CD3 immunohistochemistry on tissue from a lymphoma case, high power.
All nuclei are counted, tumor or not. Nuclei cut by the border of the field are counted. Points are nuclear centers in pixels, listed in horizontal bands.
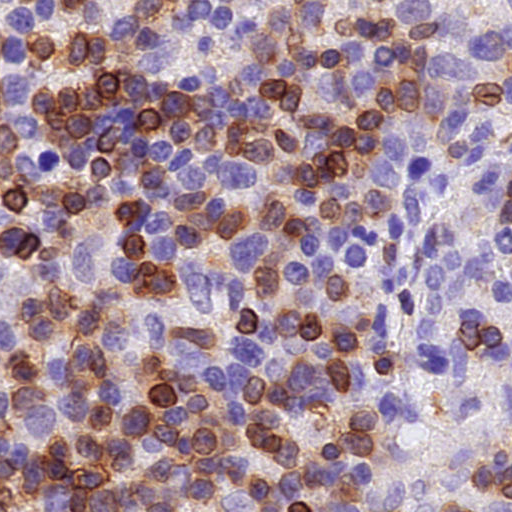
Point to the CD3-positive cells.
(42, 46); (72, 3); (77, 50); (96, 50); (146, 7); (147, 39); (264, 47); (279, 18); (307, 58); (311, 13)
(330, 58); (365, 28); (384, 29); (401, 49); (418, 59); (422, 30); (42, 102); (54, 119); (67, 99); (78, 125)
(89, 97); (108, 84); (134, 85); (149, 118); (156, 90); (175, 104); (281, 93); (286, 67); (318, 121); (369, 119)
(385, 100); (407, 95); (487, 92); (5, 168); (6, 140); (77, 158); (99, 168); (107, 140); (152, 177); (180, 131)
(205, 140); (235, 136); (258, 151); (285, 140); (306, 174); (319, 160); (337, 164); (342, 137); (365, 144); (509, 189)
(10, 240); (14, 199); (28, 245); (48, 252); (73, 202); (125, 211); (134, 246); (145, 208); (187, 236); (189, 200)
(199, 220); (232, 222); (273, 216); (294, 226); (329, 208); (353, 211); (376, 202); (389, 253); (505, 213); (31, 307)
(59, 302); (103, 299); (142, 276); (161, 282); (266, 281); (335, 288); (23, 370); (40, 327); (80, 356); (88, 321)
(97, 361); (152, 365); (168, 374); (195, 335); (246, 321); (287, 322); (300, 377); (311, 327); (338, 374); (344, 337)
(363, 324); (382, 365); (469, 334); (491, 336); (26, 397); (87, 447); (100, 417); (116, 445); (136, 423); (162, 395)
(165, 434); (184, 445); (188, 384); (197, 403); (204, 441); (254, 389); (262, 437); (264, 416); (277, 395); (356, 443)
(363, 419); (5, 469); (32, 477); (56, 470); (58, 450); (78, 500); (92, 480); (104, 501); (121, 463); (145, 494)
(160, 507); (161, 469); (201, 491); (207, 466); (235, 468); (259, 488); (287, 454); (290, 484); (298, 506); (312, 474)
(330, 451); (483, 478); (498, 478); (500, 457); (507, 491)
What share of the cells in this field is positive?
54% (135 positive).